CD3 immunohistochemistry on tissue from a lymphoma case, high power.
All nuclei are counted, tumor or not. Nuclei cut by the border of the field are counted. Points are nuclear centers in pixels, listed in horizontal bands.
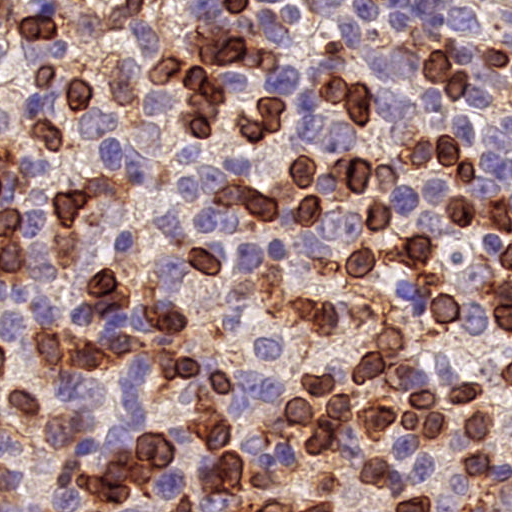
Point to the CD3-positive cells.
(38, 27), (134, 5), (236, 6), (237, 53), (269, 61), (333, 48), (494, 57), (44, 75), (79, 93), (122, 94)
(163, 71), (195, 78), (201, 107), (213, 92), (270, 112), (334, 90), (358, 103), (436, 67), (454, 83), (48, 135)
(100, 186), (199, 128), (249, 129), (302, 170), (359, 174), (385, 177), (421, 152), (447, 150), (466, 170), (7, 220)
(63, 210), (65, 248), (77, 197), (233, 194), (261, 208), (308, 210), (377, 215), (418, 248), (460, 211), (500, 215)
(10, 257), (100, 283), (106, 308), (203, 260), (302, 306), (325, 266), (327, 316), (360, 263), (444, 308), (503, 316)
(506, 258), (1, 358), (48, 346), (85, 357), (124, 344), (166, 363), (171, 321), (187, 367), (220, 382), (368, 367)
(390, 339), (506, 374), (23, 401), (57, 431), (78, 423), (218, 436), (297, 411), (318, 384), (318, 441), (327, 423)
(338, 407), (378, 416), (409, 419), (422, 399), (433, 425), (465, 393), (477, 425), (67, 472), (106, 489), (116, 471)
(139, 473), (153, 448), (184, 504), (229, 469), (260, 480), (273, 507), (319, 507), (327, 484), (373, 471), (395, 483)
(415, 504), (475, 464)
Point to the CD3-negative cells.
(35, 54), (47, 9), (58, 49), (145, 38), (204, 6), (265, 15), (277, 34), (290, 12), (326, 5), (349, 32)
(365, 8), (373, 59), (397, 20), (398, 2), (427, 5), (433, 26), (461, 18), (461, 55), (32, 104), (49, 103)
(96, 123), (131, 68), (157, 102), (233, 81), (283, 80), (306, 101), (310, 125), (312, 75), (332, 65), (390, 105)
(401, 65), (431, 99), (476, 97), (8, 185), (33, 166), (110, 153), (138, 167), (147, 139), (186, 187), (187, 155)
(210, 178), (236, 165), (325, 183), (339, 138), (435, 191), (463, 129), (483, 187), (489, 162), (496, 139), (32, 222)
(36, 198), (124, 240), (169, 227), (205, 220), (216, 247), (227, 221), (276, 249), (312, 245), (328, 225), (350, 227)
(403, 199), (429, 222), (491, 244), (2, 290), (18, 293), (39, 263), (43, 310), (82, 314), (170, 272), (249, 256)
(404, 290), (418, 305), (472, 279), (473, 317), (11, 324), (115, 321), (137, 369), (138, 320), (208, 364), (248, 381)
(267, 348), (410, 377), (443, 369), (9, 445), (66, 384), (86, 445), (88, 395), (116, 439), (127, 393), (138, 418)
(180, 433), (189, 392), (237, 404), (253, 444), (270, 389), (348, 444), (405, 445), (458, 441), (8, 478), (64, 499)
(168, 482), (206, 469), (213, 503), (266, 461), (284, 453), (421, 468), (459, 484), (499, 473)
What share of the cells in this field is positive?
46%: 92 of 200.